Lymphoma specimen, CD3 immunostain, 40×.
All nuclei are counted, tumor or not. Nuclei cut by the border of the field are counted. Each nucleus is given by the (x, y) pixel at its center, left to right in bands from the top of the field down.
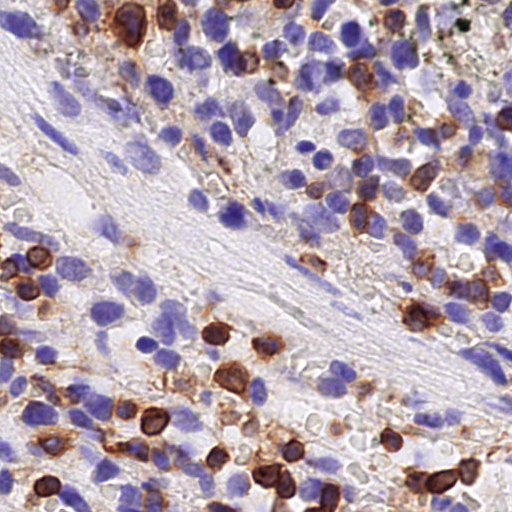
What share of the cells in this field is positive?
35%: 51 of 146.
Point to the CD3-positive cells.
(130, 21) (167, 15) (225, 2) (282, 3) (394, 20) (360, 77) (504, 118) (314, 190) (363, 165) (368, 187)
(424, 176) (428, 137) (448, 129) (463, 155) (359, 216) (504, 195) (7, 269) (26, 290) (39, 257) (421, 315)
(422, 265) (456, 287) (478, 293) (490, 273) (5, 324) (9, 356) (215, 333) (231, 377) (267, 346) (41, 384)
(53, 443) (63, 397) (126, 409) (154, 421) (336, 429) (363, 390) (390, 439) (46, 486) (137, 449) (154, 502)
(159, 459) (217, 458) (219, 507) (266, 475) (285, 485) (293, 450) (314, 509) (329, 496) (416, 481) (442, 481)
(468, 469)
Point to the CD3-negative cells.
(19, 24) (88, 10) (182, 32) (195, 58) (215, 24) (231, 58) (274, 49) (294, 33) (321, 8) (321, 41)
(349, 33) (362, 51) (387, 2) (403, 55) (422, 25) (507, 16) (62, 99) (160, 88) (209, 107) (241, 116)
(268, 94) (293, 109) (319, 74) (328, 105) (378, 116) (396, 108) (461, 111) (463, 89) (9, 175) (54, 133)
(113, 161) (141, 157) (170, 134) (220, 132) (297, 178) (304, 146) (323, 158) (353, 139) (394, 191) (395, 165)
(475, 134) (499, 163) (30, 234) (109, 230) (198, 199) (233, 216) (307, 235) (319, 217) (337, 201) (378, 226)
(405, 245) (411, 221) (438, 205) (467, 233) (483, 197) (497, 248) (48, 284) (72, 268) (105, 312) (121, 278)
(144, 288) (179, 317) (437, 277) (457, 313) (502, 301) (45, 354) (146, 344) (163, 328) (167, 358) (342, 370)
(484, 362) (491, 320) (501, 349) (18, 385) (38, 413) (80, 389) (80, 418) (99, 406) (185, 419) (258, 392)
(331, 386) (429, 419) (452, 415) (5, 450) (5, 480) (74, 499) (106, 470) (128, 495) (193, 469) (207, 485)
(236, 484) (309, 488) (328, 465) (439, 503) (459, 507)